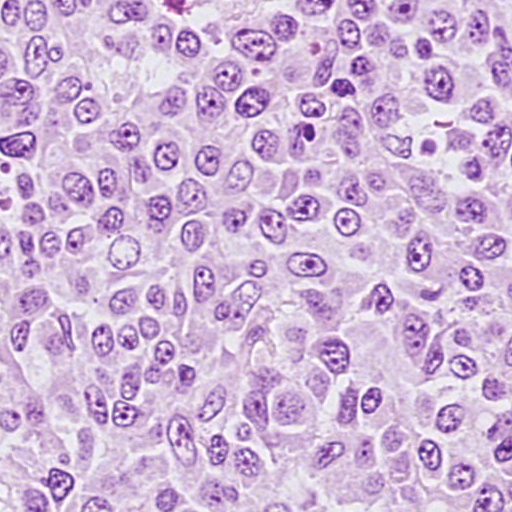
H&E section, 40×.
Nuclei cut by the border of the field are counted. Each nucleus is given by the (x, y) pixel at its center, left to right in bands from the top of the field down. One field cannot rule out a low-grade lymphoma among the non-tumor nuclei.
Diffuse large B-cell lymphoma (DLBCL).
133 of 164 nuclei (81%) belong to lymphoma cells.
The typical tumor nucleus covers about 2.5 times the area of a non-tumor nucleus.
Tumor nuclei:
(10, 11), (35, 14), (35, 56), (64, 5), (127, 11), (127, 44), (161, 37), (179, 5), (187, 43), (253, 43)
(283, 27), (313, 6), (348, 32), (360, 7), (376, 33), (398, 47), (403, 8), (442, 26), (478, 27), (15, 91)
(29, 113), (67, 89), (86, 110), (172, 101), (209, 102), (226, 76), (251, 101), (311, 105), (325, 64), (360, 65)
(385, 110), (438, 82), (481, 110), (501, 72), (16, 143), (25, 185), (77, 188), (106, 181), (124, 136), (141, 169)
(166, 155), (207, 160), (238, 177), (265, 143), (295, 141), (312, 174), (349, 131), (351, 191), (376, 181), (397, 145)
(427, 147), (458, 138), (471, 168), (497, 141), (4, 242), (26, 242), (33, 213), (49, 243), (56, 204), (74, 240)
(111, 219), (124, 251), (159, 207), (190, 197), (192, 234), (233, 219), (273, 225), (302, 208), (346, 220), (401, 222)
(419, 251), (427, 193), (470, 210), (488, 246), (30, 267), (32, 300), (122, 301), (155, 296), (202, 283), (245, 298)
(257, 268), (306, 264), (319, 304), (432, 293), (471, 277), (19, 335), (54, 344), (102, 340), (105, 382), (127, 336)
(130, 381), (148, 327), (152, 374), (164, 352), (186, 374), (265, 378), (317, 381), (335, 356), (414, 333), (434, 355)
(462, 365), (9, 420), (33, 410), (65, 402), (84, 442), (95, 403), (124, 413), (181, 439), (211, 403), (243, 431)
(255, 408), (286, 407), (347, 405), (371, 399), (392, 438), (450, 416), (492, 388), (500, 428), (34, 500), (59, 483)
(95, 505), (166, 499), (210, 492), (217, 449), (246, 461), (327, 453), (365, 455), (373, 482), (398, 462), (429, 453)
(460, 475), (488, 499), (504, 449)
Non-tumor nuclei:
(2, 63), (54, 53), (85, 2), (107, 41), (212, 31), (314, 47), (423, 48), (499, 33), (505, 51), (51, 117)
(87, 85), (341, 87), (5, 167), (80, 142), (288, 183), (308, 131), (155, 225), (359, 251), (81, 285), (178, 302)
(222, 310), (381, 298), (470, 302), (66, 330), (253, 334), (296, 334), (462, 336), (156, 432), (44, 481), (63, 458)
(229, 492)